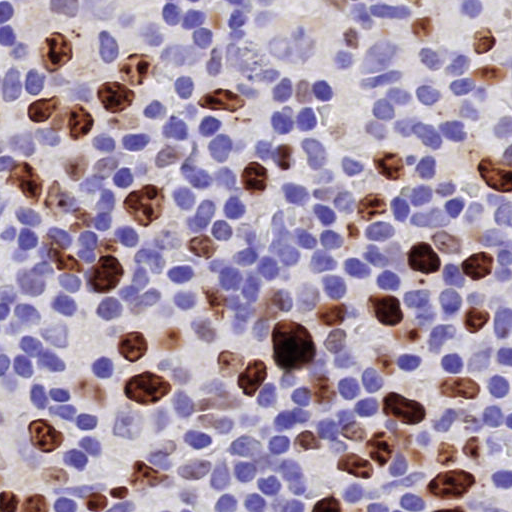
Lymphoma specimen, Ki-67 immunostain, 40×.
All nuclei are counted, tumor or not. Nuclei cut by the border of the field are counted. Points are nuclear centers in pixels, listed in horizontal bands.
Positive:
(55, 52); (65, 7); (338, 3); (350, 38); (421, 26); (483, 41); (42, 108); (58, 121); (80, 121); (114, 96)
(124, 122); (135, 68); (221, 100); (488, 74); (24, 180); (76, 165); (104, 165); (164, 156); (253, 177); (284, 155)
(388, 165); (495, 174); (58, 200); (79, 219); (107, 247); (144, 204); (201, 246); (371, 204); (445, 241); (64, 261)
(106, 274); (213, 300); (283, 300); (331, 313); (385, 309); (422, 257); (473, 318); (478, 265); (132, 344); (170, 339)
(203, 328); (229, 362); (334, 339); (385, 363); (44, 435); (92, 390); (146, 388); (218, 402); (305, 440); (321, 389)
(354, 431); (379, 446); (401, 407); (402, 438); (457, 387); (471, 446); (8, 502); (34, 504); (53, 474); (95, 502)
(118, 491); (145, 475); (193, 469); (327, 505); (353, 464); (445, 452); (449, 483); (450, 509)
Ki-67-positive nuclei: 68 (26% of all counted)